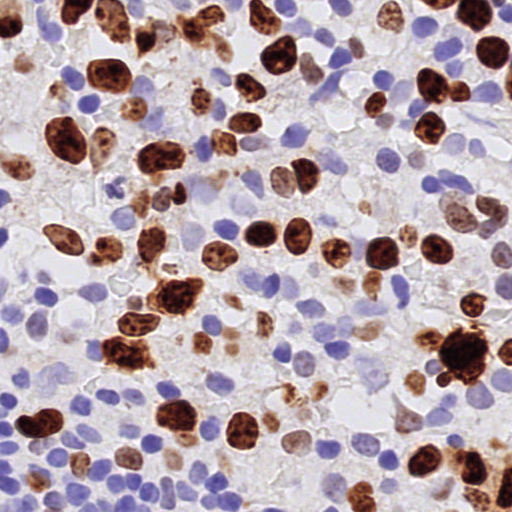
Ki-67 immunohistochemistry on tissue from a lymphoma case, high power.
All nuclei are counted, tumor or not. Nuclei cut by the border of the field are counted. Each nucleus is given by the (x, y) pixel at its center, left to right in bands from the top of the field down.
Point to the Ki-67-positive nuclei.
(10, 26); (21, 63); (72, 9); (112, 20); (144, 41); (163, 30); (193, 30); (209, 14); (222, 47); (263, 17)
(278, 55); (356, 46); (391, 16); (439, 3); (474, 13); (491, 51); (109, 74); (133, 108); (200, 100); (244, 122)
(249, 87); (309, 69); (375, 104); (384, 120); (430, 127); (431, 84); (459, 91); (509, 79); (17, 166); (65, 139)
(100, 146); (160, 156); (223, 141); (253, 141); (283, 181); (306, 173); (415, 158); (63, 238); (109, 247); (140, 203)
(150, 243); (161, 199); (178, 193); (218, 254); (260, 234); (297, 235); (336, 251); (382, 252); (407, 233); (435, 249)
(459, 218); (484, 203); (486, 228); (500, 215); (501, 254); (95, 258); (133, 301); (176, 295); (232, 300); (345, 285)
(371, 282); (473, 304); (37, 324); (126, 352); (137, 323); (202, 343); (263, 323); (303, 363); (416, 382); (429, 338)
(444, 378); (465, 351); (505, 351); (40, 423); (176, 416); (185, 439); (242, 431); (270, 422); (287, 392); (296, 440)
(318, 391); (406, 419); (37, 480); (79, 464); (127, 457); (172, 458); (334, 486); (361, 496); (423, 460); (473, 468)
(477, 497); (506, 488)
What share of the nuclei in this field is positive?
48% (92 positive).